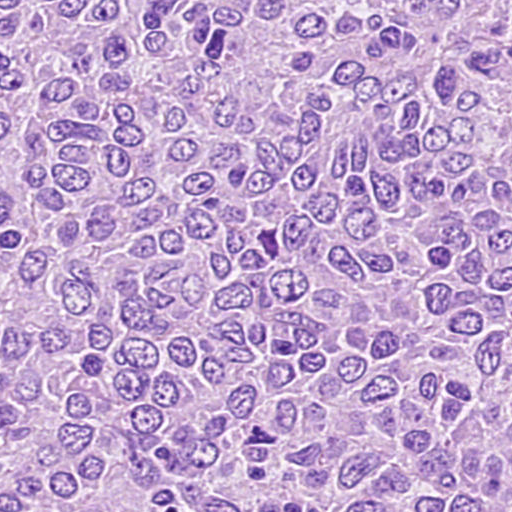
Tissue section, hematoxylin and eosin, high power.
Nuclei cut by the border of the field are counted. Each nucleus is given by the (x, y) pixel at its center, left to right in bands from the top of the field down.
The field holds 196 nuclei.
Nuclei:
(3, 60) (5, 26) (8, 3) (36, 22) (71, 6) (105, 9) (114, 49) (151, 20) (154, 40) (162, 5)
(194, 12) (201, 28) (215, 43) (227, 16) (268, 8) (301, 60) (310, 25) (348, 23) (352, 1) (373, 49)
(374, 21) (390, 37) (408, 41) (3, 123) (9, 77) (57, 89) (87, 110) (113, 81) (123, 112) (175, 118)
(190, 83) (208, 69) (225, 111) (244, 124) (308, 125) (318, 102) (347, 71) (366, 88) (381, 110) (398, 87)
(410, 115) (445, 82) (467, 99) (35, 144) (35, 175) (60, 129) (70, 176) (74, 153) (89, 130) (117, 159)
(128, 134) (137, 190) (182, 148) (197, 182) (224, 154) (236, 174) (259, 181) (268, 157) (290, 147) (302, 177)
(339, 160) (354, 184) (358, 152) (384, 188) (391, 152) (410, 143) (418, 186) (435, 138) (435, 185) (457, 161)
(461, 129) (476, 182) (500, 189) (2, 212) (10, 238) (50, 198) (67, 232) (99, 227) (143, 246) (145, 217)
(170, 241) (198, 223) (210, 202) (230, 214) (234, 240) (263, 207) (268, 241) (296, 230) (313, 251) (323, 205)
(358, 221) (439, 254) (454, 235) (458, 192) (484, 219) (500, 240) (33, 265) (75, 296) (79, 269) (103, 314)
(127, 286) (137, 311) (157, 296) (161, 269) (192, 289) (220, 264) (233, 296) (251, 260) (256, 278) (264, 297)
(289, 284) (289, 316) (326, 297) (344, 262) (376, 260) (437, 297) (466, 297) (470, 266) (493, 306) (501, 278)
(2, 381) (14, 342) (53, 339) (91, 364) (99, 335) (118, 357) (130, 383) (139, 351) (158, 325) (181, 350)
(206, 345) (212, 368) (232, 330) (239, 354) (257, 333) (280, 373) (282, 346) (304, 338) (311, 361) (313, 323)
(351, 368) (356, 338) (384, 344) (443, 352) (465, 321) (489, 352) (7, 414) (19, 433) (27, 386) (75, 436)
(77, 405) (146, 418) (148, 442) (164, 390) (180, 434) (215, 426) (241, 400) (259, 436) (285, 413) (314, 412)
(329, 385) (379, 388) (387, 420) (409, 409) (416, 439) (427, 384) (450, 408) (458, 389) (490, 410) (9, 503)
(28, 485) (49, 454) (63, 483) (90, 466) (143, 470) (161, 452) (162, 496) (171, 509) (173, 464) (188, 489)
(203, 452) (217, 505) (256, 452) (256, 472) (291, 507) (305, 454) (315, 477) (357, 467) (365, 506) (395, 479)
(428, 504) (435, 461) (447, 480) (461, 503) (469, 464) (493, 465)